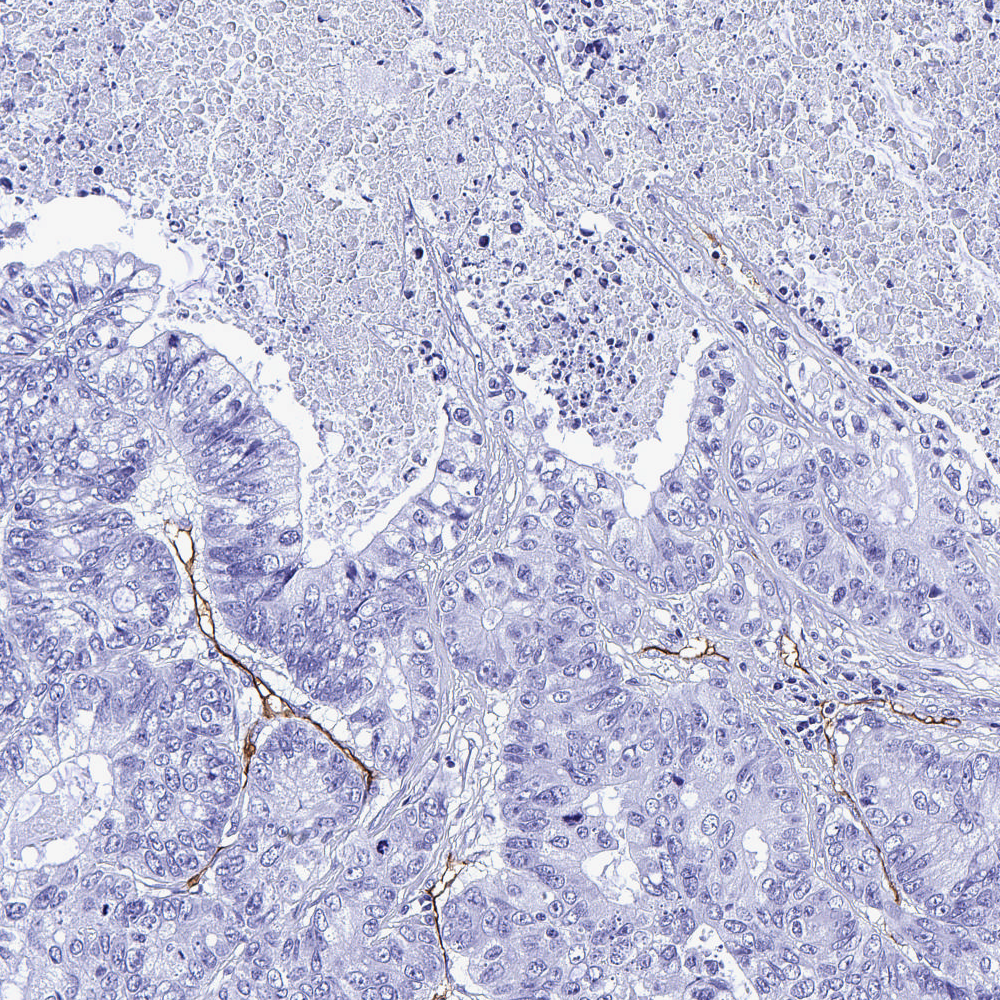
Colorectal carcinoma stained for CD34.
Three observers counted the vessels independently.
Vessel count, median: 8
Range across observers: 5 to 9
Microvessel density: about 30 per mm²